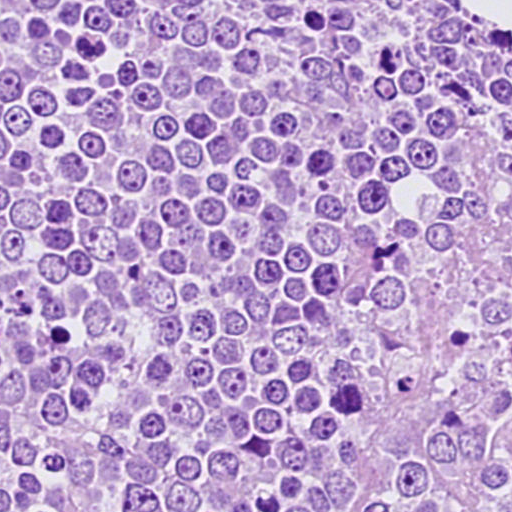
Tissue section, hematoxylin and eosin, high power.
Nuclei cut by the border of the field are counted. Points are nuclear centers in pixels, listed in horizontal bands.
The field holds 181 nuclei.
Nuclei:
(9, 29) (37, 28) (45, 3) (47, 53) (62, 36) (70, 13) (89, 46) (97, 18) (118, 38) (119, 6)
(162, 27) (187, 12) (194, 33) (210, 60) (226, 33) (246, 60) (277, 10) (314, 20) (341, 18) (349, 43)
(389, 58) (393, 2) (443, 54) (446, 31) (453, 3) (491, 63) (500, 37) (8, 84) (17, 120) (41, 102)
(74, 70) (79, 96) (103, 110) (105, 80) (127, 73) (147, 95) (151, 65) (165, 127) (177, 81) (198, 125)
(208, 84) (223, 104) (252, 103) (282, 123) (316, 67) (340, 83) (384, 86) (403, 121) (411, 81) (440, 121)
(456, 89) (500, 89) (506, 123) (508, 68) (2, 144) (20, 159) (51, 136) (72, 166) (91, 144) (132, 175)
(158, 156) (160, 185) (188, 186) (189, 152) (216, 181) (218, 149) (239, 128) (244, 167) (263, 149) (283, 186)
(290, 154) (320, 161) (351, 139) (359, 163) (385, 138) (394, 168) (421, 153) (446, 178) (505, 161) (3, 198)
(12, 244) (25, 214) (58, 237) (59, 211) (90, 202) (99, 242) (125, 213) (127, 248) (150, 234) (173, 211)
(187, 234) (211, 211) (220, 245) (244, 194) (271, 243) (273, 213) (324, 238) (328, 206) (363, 236) (372, 196)
(405, 227) (438, 236) (450, 208) (473, 203) (52, 268) (53, 308) (78, 262) (96, 318) (110, 289) (158, 292)
(173, 261) (188, 292) (236, 284) (257, 305) (267, 270) (285, 314) (294, 288) (296, 259) (313, 309) (324, 278)
(387, 292) (496, 310) (24, 351) (38, 379) (59, 334) (59, 370) (90, 372) (157, 367) (169, 329) (199, 371)
(201, 328) (225, 349) (231, 380) (234, 323) (263, 359) (289, 339) (298, 370) (459, 336) (474, 371) (4, 429)
(12, 387) (54, 409) (80, 397) (108, 444) (152, 424) (185, 410) (202, 446) (211, 398) (214, 426) (238, 424)
(256, 446) (266, 420) (276, 390) (307, 397) (322, 426) (346, 398) (441, 447) (450, 419) (471, 442) (501, 402)
(4, 500) (23, 451) (29, 482) (54, 461) (139, 499) (140, 469) (158, 452) (182, 498) (188, 467) (223, 465)
(266, 504) (289, 486) (293, 453) (297, 509) (317, 499) (338, 486) (347, 451) (377, 507) (411, 478) (427, 506)
(494, 475)